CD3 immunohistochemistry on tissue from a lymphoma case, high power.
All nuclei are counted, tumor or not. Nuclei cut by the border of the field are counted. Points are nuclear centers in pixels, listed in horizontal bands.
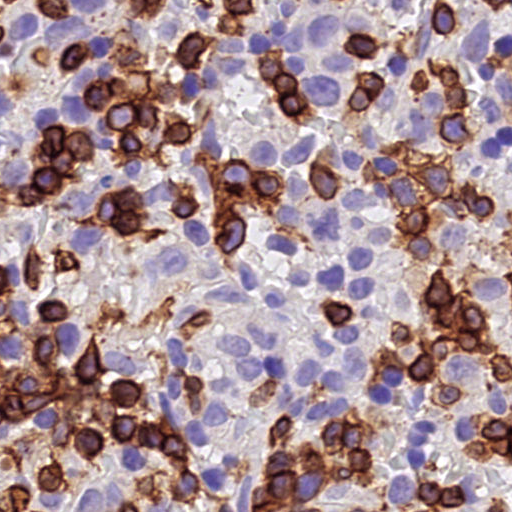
47% of the counted nuclei are positive (103 of 218).
Positive:
(0, 32); (5, 50); (8, 1); (40, 56); (54, 7); (74, 56); (128, 58); (147, 6); (190, 50); (228, 24)
(236, 5); (361, 44); (410, 45); (443, 19); (495, 1); (97, 95); (120, 115); (138, 83); (147, 114); (166, 92)
(269, 69); (285, 84); (290, 104); (359, 99); (370, 81); (419, 81); (448, 75); (455, 97); (46, 180); (52, 140)
(61, 162); (78, 144); (130, 142); (176, 132); (205, 161); (235, 173); (267, 185); (322, 180); (402, 191); (416, 158)
(436, 179); (453, 128); (28, 195); (106, 209); (127, 198); (127, 221); (183, 206); (233, 232); (415, 222); (420, 246)
(476, 202); (1, 278); (1, 306); (31, 267); (52, 310); (63, 260); (198, 318); (337, 312); (438, 289); (449, 311)
(472, 317); (43, 349); (88, 363); (192, 383); (400, 334); (422, 366); (443, 346); (466, 339); (501, 367); (11, 406)
(27, 384); (36, 404); (58, 388); (61, 432); (88, 441); (104, 412); (123, 427); (124, 392); (151, 435); (174, 445)
(262, 393); (279, 428); (331, 432); (351, 438); (448, 395); (477, 446); (495, 430); (500, 446); (18, 497); (50, 476)
(128, 508); (146, 485); (187, 482); (259, 494); (267, 506); (276, 461); (282, 484); (308, 484); (312, 460); (344, 472)
(359, 459); (428, 493); (451, 496)
Negative:
(23, 26); (65, 30); (88, 4); (99, 46); (165, 29); (202, 12); (230, 44); (259, 44); (277, 27); (287, 8)
(293, 38); (322, 28); (337, 62); (397, 4); (424, 31); (476, 41); (503, 46); (4, 104); (44, 117); (74, 108)
(82, 77); (102, 126); (104, 70); (190, 84); (208, 76); (230, 64); (294, 64); (320, 89); (384, 98); (396, 64)
(417, 125); (431, 104); (485, 71); (489, 109); (504, 85); (9, 139); (12, 173); (104, 143); (132, 166); (185, 156)
(199, 179); (210, 140); (262, 153); (295, 187); (300, 150); (351, 159); (366, 136); (378, 188); (384, 164); (491, 147)
(504, 135); (76, 202); (85, 238); (159, 193); (195, 231); (280, 244); (288, 216); (326, 224); (353, 199); (355, 222)
(378, 234); (453, 235); (12, 273); (18, 310); (170, 260); (183, 316); (224, 294); (247, 276); (272, 300); (298, 277)
(331, 277); (359, 257); (361, 286); (490, 288); (10, 346); (67, 338); (118, 362); (175, 351); (233, 345); (249, 367)
(261, 335); (273, 365); (306, 372); (322, 346); (331, 379); (346, 334); (354, 363); (392, 374); (458, 366); (46, 417)
(165, 407); (172, 386); (195, 432); (214, 414); (220, 384); (295, 407); (316, 409); (337, 406); (379, 393); (416, 438)
(418, 396); (424, 426); (464, 430); (497, 401); (50, 499); (91, 499); (113, 494); (133, 458); (213, 478); (230, 460)
(243, 494); (336, 490); (401, 489); (415, 458); (467, 489)